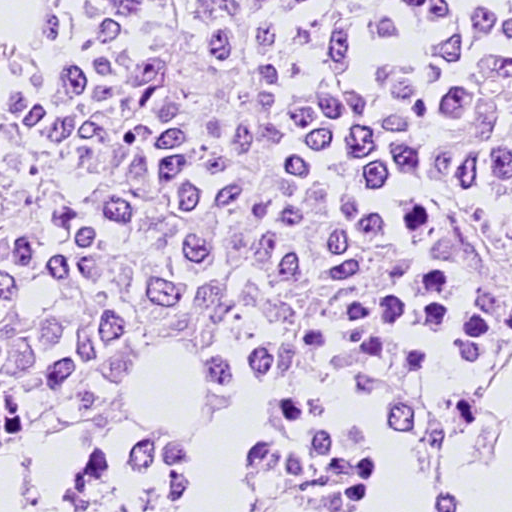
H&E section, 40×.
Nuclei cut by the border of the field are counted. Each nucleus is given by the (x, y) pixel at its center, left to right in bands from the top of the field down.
Nuclei:
(50, 26) (107, 30) (124, 5) (215, 8) (220, 43) (265, 33) (337, 43) (386, 27) (415, 1) (438, 6)
(451, 48) (483, 18) (507, 27) (17, 103) (34, 115) (76, 79) (102, 65) (102, 93) (144, 71) (168, 111)
(214, 127) (243, 97) (266, 99) (268, 72) (303, 115) (329, 105) (354, 100) (395, 122) (402, 88) (419, 107)
(453, 100) (485, 117) (503, 67) (61, 128) (87, 129) (128, 137) (170, 138) (170, 167) (216, 164) (242, 138)
(271, 132) (295, 164) (318, 138) (359, 140) (375, 173) (407, 156) (443, 161) (467, 171) (501, 161) (22, 250)
(65, 216) (84, 236) (117, 208) (187, 195) (194, 247) (228, 194) (260, 208) (268, 241) (290, 214) (337, 241)
(349, 206) (371, 221) (415, 217) (441, 249) (6, 285) (58, 266) (85, 266) (162, 291) (208, 295) (222, 310)
(288, 264) (344, 269) (355, 310) (392, 307) (399, 266) (433, 279) (434, 313) (484, 299) (24, 359) (51, 329)
(60, 370) (84, 344) (110, 325) (117, 364) (218, 369) (260, 359) (284, 357) (314, 337) (355, 335) (364, 381)
(372, 346) (415, 357) (467, 349) (475, 325) (508, 321) (10, 403) (12, 424) (85, 398) (289, 409) (315, 406)
(321, 442) (401, 417) (434, 432) (465, 410) (73, 499) (80, 481) (96, 463) (142, 454) (174, 454) (176, 484)
(262, 455) (293, 465) (332, 501) (339, 465) (355, 491) (364, 467) (444, 502)
The field holds 117 nuclei.